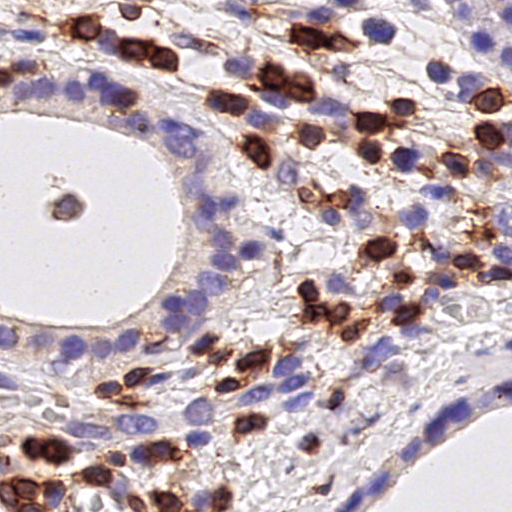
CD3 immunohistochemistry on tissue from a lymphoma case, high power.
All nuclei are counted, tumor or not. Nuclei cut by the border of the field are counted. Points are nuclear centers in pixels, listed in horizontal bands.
Positive:
(85, 27) (130, 11) (133, 49) (165, 59) (307, 35) (341, 42) (5, 77) (117, 95) (227, 103) (272, 77)
(301, 86) (371, 122) (403, 105) (488, 100) (257, 151) (311, 135) (370, 152) (455, 162) (483, 168) (488, 135)
(305, 194) (339, 198) (380, 247) (307, 291) (313, 312) (337, 313) (400, 277) (406, 312) (466, 260) (493, 274)
(135, 375) (203, 342) (220, 355) (251, 359) (355, 327) (33, 447) (108, 389) (227, 384) (243, 424) (257, 419)
(309, 444) (336, 399) (7, 494) (27, 489) (32, 508) (53, 493) (57, 450) (96, 475) (136, 503) (160, 449)
(166, 501) (220, 499)
38% of the counted nuclei are positive (52 positive).